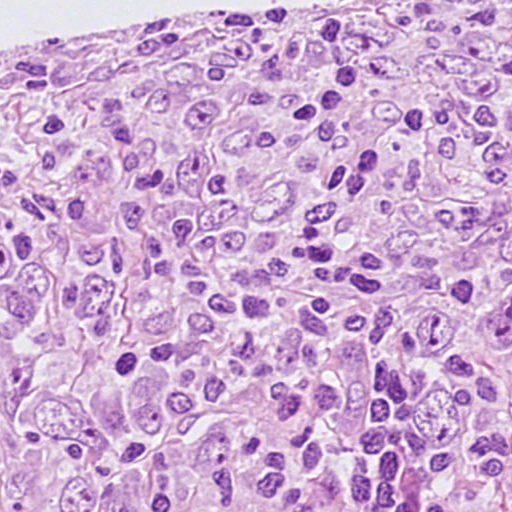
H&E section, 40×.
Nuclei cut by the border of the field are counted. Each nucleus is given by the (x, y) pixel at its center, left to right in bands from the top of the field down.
Nuclei:
(52, 40) (148, 46) (157, 24) (169, 37) (217, 12) (221, 60) (238, 19) (238, 48) (255, 34) (265, 47)
(270, 61) (275, 13) (292, 50) (314, 47) (330, 29) (337, 54) (361, 43) (402, 20) (421, 9) (432, 42)
(435, 25) (447, 62) (478, 45) (483, 16) (32, 68) (35, 83) (53, 124) (62, 74) (102, 73) (110, 104)
(110, 119) (143, 88) (159, 100) (180, 74) (198, 90) (200, 114) (216, 73) (258, 97) (272, 74) (287, 100)
(305, 111) (330, 99) (346, 74) (386, 110) (388, 67) (413, 118) (441, 117) (446, 104) (478, 83) (484, 116)
(507, 67) (8, 176) (48, 159) (123, 135) (130, 160) (142, 181) (146, 149) (156, 177) (165, 187) (192, 172)
(216, 183) (237, 140) (265, 139) (292, 140) (306, 162) (326, 129) (336, 177) (339, 141) (354, 183) (367, 160)
(409, 184) (413, 167) (446, 147) (468, 132) (481, 138) (494, 151) (497, 175) (21, 245) (31, 207) (44, 200)
(75, 208) (90, 253) (134, 216) (153, 245) (160, 214) (181, 229) (207, 241) (217, 214) (234, 240) (265, 240)
(273, 201) (297, 251) (309, 232) (318, 252) (321, 212) (343, 224) (384, 206) (401, 241) (444, 217) (469, 210)
(492, 233) (507, 248) (4, 259) (15, 303) (32, 278) (69, 294) (96, 295) (115, 256) (146, 266) (163, 266)
(190, 268) (195, 286) (221, 303) (241, 276) (255, 305) (260, 276) (277, 265) (320, 272) (320, 305) (341, 273)
(364, 282) (369, 261) (382, 318) (424, 261) (462, 290) (506, 274) (11, 328) (16, 381) (102, 324) (125, 363)
(159, 322) (161, 351) (186, 377) (199, 321) (235, 367) (244, 347) (262, 368) (288, 349) (309, 354) (311, 321)
(351, 355) (354, 322) (376, 335) (380, 374) (407, 342) (416, 381) (435, 329) (458, 365) (499, 326) (31, 435)
(65, 423) (145, 387) (148, 417) (179, 401) (187, 423) (213, 388) (252, 445) (277, 390) (288, 406) (301, 437)
(325, 396) (355, 396) (372, 441) (378, 409) (394, 437) (395, 388) (402, 411) (414, 442) (436, 417) (462, 396)
(485, 387) (489, 444) (17, 485) (17, 506) (74, 450) (76, 496) (102, 470) (132, 451) (159, 461) (159, 503)
(161, 480) (214, 449) (223, 484) (269, 483) (275, 460) (291, 495) (311, 455) (360, 487) (385, 494) (388, 465)
(403, 507) (435, 508) (440, 461) (493, 466)
The field holds 194 nuclei.